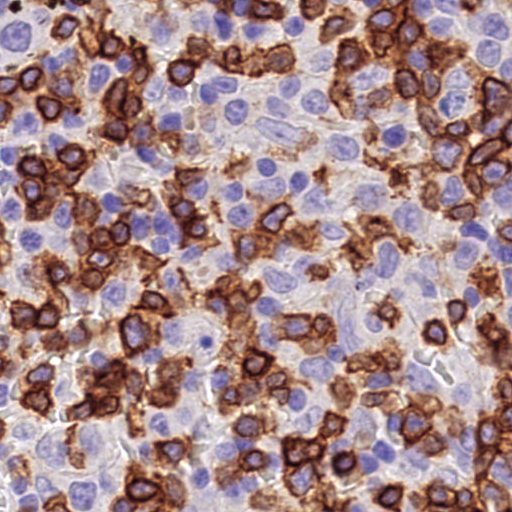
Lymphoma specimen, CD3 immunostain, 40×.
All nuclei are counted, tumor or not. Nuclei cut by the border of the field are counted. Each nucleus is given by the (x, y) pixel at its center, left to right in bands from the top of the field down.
46% of the counted nuclei are positive (116 of 250).
Positive:
(65, 26) (89, 41) (111, 46) (139, 54) (197, 46) (231, 56) (253, 63) (264, 9) (279, 58) (313, 7)
(332, 25) (348, 55) (381, 41) (383, 18) (408, 31) (2, 109) (7, 85) (30, 78) (49, 106) (63, 87)
(116, 99) (133, 104) (140, 73) (180, 72) (338, 91) (379, 96) (406, 82) (430, 83) (430, 120) (457, 127)
(494, 95) (30, 188) (32, 166) (67, 176) (71, 156) (116, 130) (142, 131) (186, 175) (472, 182) (488, 150)
(508, 132) (4, 251) (41, 207) (81, 241) (84, 209) (100, 238) (120, 233) (135, 194) (170, 192) (182, 208)
(197, 230) (247, 246) (276, 217) (299, 237) (358, 251) (375, 230) (462, 211) (507, 232) (22, 313) (48, 316)
(57, 273) (92, 278) (100, 258) (153, 298) (222, 283) (236, 301) (253, 292) (318, 272) (387, 310) (456, 310)
(3, 341) (41, 373) (54, 341) (76, 335) (112, 375) (132, 382) (134, 331) (168, 370) (255, 362) (275, 378)
(296, 327) (321, 324) (362, 361) (390, 355) (435, 332) (492, 333) (37, 400) (82, 409) (107, 404) (162, 397)
(229, 394) (247, 425) (248, 390) (279, 393) (332, 422) (340, 388) (372, 399) (414, 426) (432, 444) (488, 432)
(505, 387) (507, 414) (57, 507) (121, 506) (141, 489) (173, 449) (174, 489) (253, 459) (295, 453) (313, 449)
(343, 462) (390, 496) (436, 495) (463, 498) (483, 463) (490, 491)
Negative:
(3, 5) (16, 36) (42, 16) (51, 63) (68, 54) (69, 6) (124, 63) (160, 33) (200, 20) (213, 0)
(223, 24) (240, 6) (253, 31) (293, 25) (322, 60) (338, 1) (369, 2) (417, 60) (422, 8) (438, 26)
(446, 5) (488, 52) (495, 27) (25, 124) (71, 121) (97, 76) (154, 87) (170, 121) (176, 93) (207, 122)
(208, 94) (224, 84) (236, 111) (277, 105) (289, 84) (315, 101) (361, 107) (369, 77) (452, 103) (456, 79)
(490, 126) (506, 68) (7, 175) (8, 154) (56, 139) (145, 154) (190, 143) (196, 188) (234, 191) (265, 166)
(269, 187) (280, 131) (297, 182) (340, 146) (394, 136) (446, 151) (451, 191) (494, 170) (509, 183) (11, 209)
(30, 239) (62, 213) (111, 202) (139, 225) (159, 246) (161, 222) (190, 253) (241, 214) (279, 251) (315, 200)
(331, 231) (370, 196) (406, 216) (466, 255) (474, 230) (500, 250) (502, 196) (114, 290) (169, 279) (216, 306)
(226, 260) (269, 305) (278, 278) (386, 260) (424, 284) (428, 266) (470, 296) (507, 280) (98, 360) (152, 355)
(172, 331) (194, 379) (205, 341) (219, 378) (266, 335) (317, 368) (335, 352) (346, 333) (373, 323) (378, 380)
(419, 378) (2, 394) (23, 431) (43, 445) (89, 438) (160, 423) (243, 444) (297, 398) (308, 417) (338, 444)
(362, 425) (394, 421) (461, 393) (467, 437) (13, 462) (19, 485) (29, 502) (44, 488) (58, 456) (77, 459)
(82, 494) (143, 451) (200, 477) (224, 450) (231, 489) (249, 483) (273, 460) (302, 476) (367, 463) (383, 451)
(415, 458) (448, 476) (462, 460) (501, 474)